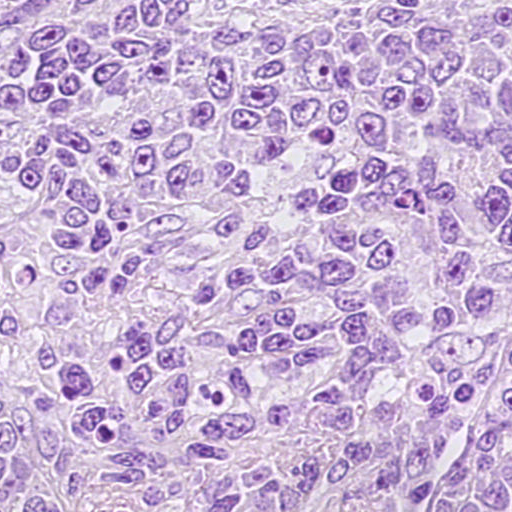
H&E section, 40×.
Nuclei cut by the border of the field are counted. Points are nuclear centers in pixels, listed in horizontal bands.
Nuclei:
(10, 17) (19, 62) (34, 5) (46, 36) (76, 48) (84, 1) (87, 61) (125, 17) (130, 47) (149, 10)
(162, 46) (166, 1) (176, 11) (230, 35) (272, 42) (302, 44) (322, 36) (355, 43) (394, 48) (395, 15)
(407, 2) (432, 34) (503, 15) (10, 95) (40, 91) (51, 68) (58, 104) (69, 84) (105, 72) (158, 70)
(201, 112) (220, 76) (244, 118) (258, 95) (269, 68) (275, 119) (304, 111) (319, 70) (337, 111) (344, 78)
(367, 73) (370, 127) (393, 96) (409, 71) (421, 97) (446, 66) (505, 97) (11, 163) (28, 177) (41, 144)
(54, 181) (65, 157) (71, 138) (107, 164) (113, 146) (141, 129) (142, 159) (177, 174) (178, 144) (196, 176)
(224, 166) (238, 182) (270, 148) (322, 135) (324, 166) (342, 181) (373, 168) (392, 180) (426, 168) (506, 153)
(506, 176) (1, 246) (65, 238) (74, 217) (82, 195) (100, 235) (118, 211) (121, 226) (154, 247) (164, 224)
(228, 224) (254, 239) (302, 253) (305, 198) (332, 203) (343, 239) (370, 237) (371, 199) (410, 199) (441, 192)
(447, 226) (494, 204) (506, 232) (25, 275) (58, 314) (67, 263) (70, 285) (94, 277) (117, 283) (131, 264)
(203, 295) (240, 277) (246, 301) (272, 297) (280, 270) (285, 316) (335, 271) (349, 300) (381, 256) (406, 318)
(442, 316) (456, 267) (478, 299) (7, 324) (46, 356) (74, 380) (116, 362) (130, 333) (139, 378) (140, 347)
(168, 329) (170, 358) (210, 339) (231, 349) (238, 380) (246, 339) (263, 324) (277, 343) (304, 331) (309, 354)
(354, 327) (359, 359) (385, 349) (435, 363) (453, 375) (460, 346) (483, 373) (510, 357) (6, 437) (22, 421)
(41, 404) (47, 443) (92, 417) (104, 433) (116, 412) (154, 408) (175, 420) (180, 389) (204, 391) (212, 430)
(217, 397) (235, 424) (278, 414) (328, 394) (343, 417) (424, 392) (438, 406) (439, 445) (463, 392) (486, 441)
(507, 398) (1, 465) (19, 468) (34, 503) (74, 481) (123, 475) (130, 457) (153, 495) (155, 460) (206, 451)
(225, 503) (255, 476) (269, 487) (288, 498) (308, 474) (337, 470) (357, 451) (388, 474) (416, 461) (421, 491)
(457, 477) (470, 507) (483, 462) (495, 495) (507, 474)
The field holds 185 nuclei.